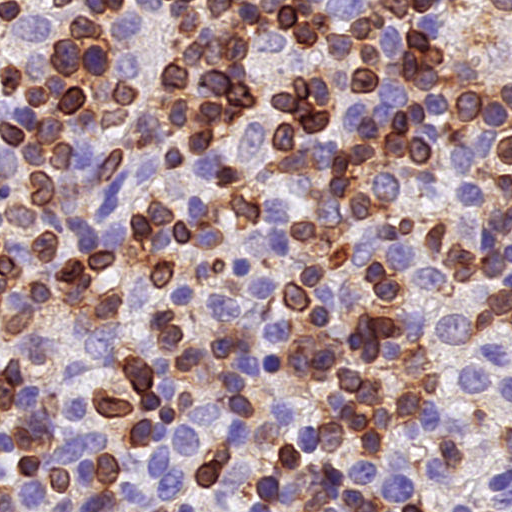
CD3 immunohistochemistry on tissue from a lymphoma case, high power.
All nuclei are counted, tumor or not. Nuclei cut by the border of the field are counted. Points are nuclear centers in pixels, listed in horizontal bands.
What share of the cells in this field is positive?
57% (140 positive).
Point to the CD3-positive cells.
(8, 9) (60, 2) (65, 56) (83, 28) (95, 60) (97, 4) (114, 3) (178, 6) (189, 21) (192, 53)
(212, 50) (235, 49) (249, 13) (286, 16) (302, 6) (304, 32) (320, 21) (339, 44) (360, 28) (368, 54)
(376, 19) (395, 6) (417, 39) (422, 4) (432, 56) (502, 3) (10, 76) (36, 95) (55, 85) (71, 100)
(100, 89) (113, 117) (123, 93) (174, 75) (178, 111) (210, 108) (215, 82) (231, 113) (236, 70) (240, 95)
(284, 101) (300, 87) (311, 117) (318, 90) (363, 80) (399, 122) (415, 112) (426, 79) (468, 105) (507, 94)
(11, 133) (33, 153) (41, 187) (48, 130) (60, 156) (111, 164) (173, 156) (200, 140) (226, 175) (282, 136)
(293, 160) (339, 167) (339, 185) (361, 152) (367, 128) (395, 143) (420, 150) (504, 181) (505, 150) (20, 215)
(45, 246) (140, 226) (159, 214) (181, 232) (244, 207) (303, 230) (331, 234) (359, 205) (405, 226) (434, 239)
(507, 221) (2, 284) (5, 265) (39, 292) (74, 279) (100, 259) (107, 306) (161, 273) (162, 319) (295, 297)
(311, 275) (338, 258) (374, 271) (386, 288) (458, 256) (464, 273) (483, 319) (501, 300) (12, 374) (20, 320)
(138, 373) (169, 337) (189, 357) (221, 345) (298, 360) (307, 344) (324, 359) (349, 379) (354, 341) (364, 328)
(372, 348) (382, 326) (21, 438) (114, 407) (140, 432) (150, 401) (167, 414) (241, 405) (329, 435) (347, 410)
(358, 422) (368, 392) (370, 440) (381, 418) (407, 404) (508, 440) (29, 463) (60, 479) (100, 502) (106, 468)
(208, 473) (259, 507) (267, 487) (289, 456) (329, 489) (332, 474) (352, 498) (366, 507) (410, 508) (451, 451)